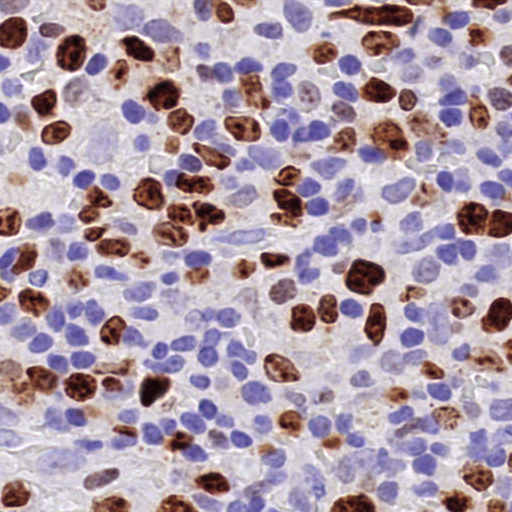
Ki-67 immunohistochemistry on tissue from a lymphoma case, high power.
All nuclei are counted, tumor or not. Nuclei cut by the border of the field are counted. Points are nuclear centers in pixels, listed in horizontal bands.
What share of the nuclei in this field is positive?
38%: 104 of 274.
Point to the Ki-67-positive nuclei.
(11, 5) (13, 33) (51, 28) (72, 52) (95, 4) (137, 48) (169, 59) (202, 9) (225, 14) (245, 2)
(321, 51) (375, 14) (379, 42) (419, 2) (479, 35) (486, 3) (505, 55) (23, 121) (43, 101) (75, 91)
(117, 73) (163, 94) (180, 120) (204, 73) (243, 127) (254, 92) (307, 94) (343, 111) (376, 91) (407, 99)
(426, 126) (477, 112) (499, 97) (16, 178) (55, 132) (172, 144) (194, 183) (210, 154) (287, 175) (344, 140)
(388, 138) (9, 220) (57, 249) (89, 213) (94, 233) (97, 196) (114, 246) (149, 193) (170, 233) (180, 212)
(206, 214) (285, 219) (286, 200) (424, 194) (472, 218) (500, 223) (4, 292) (25, 258) (33, 301) (77, 278)
(138, 260) (196, 275) (244, 268) (274, 258) (283, 290) (301, 316) (327, 306) (340, 265) (363, 276) (411, 292)
(461, 307) (496, 315) (9, 369) (42, 379) (112, 330) (112, 383) (113, 367) (279, 368) (375, 323) (431, 370)
(486, 359) (508, 349) (22, 393) (80, 386) (124, 429) (152, 387) (179, 440) (228, 439) (289, 422) (324, 396)
(331, 442) (396, 394) (404, 429) (445, 415) (14, 493) (101, 478) (110, 504) (175, 503) (211, 482) (256, 488)
(353, 503) (456, 501) (476, 475) (494, 505)
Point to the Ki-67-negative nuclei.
(3, 62) (36, 47) (96, 63) (126, 16) (162, 31) (203, 49) (268, 29) (297, 15) (337, 1) (403, 55)
(416, 27) (433, 62) (438, 36) (455, 19) (468, 59) (501, 16) (3, 111) (12, 86) (131, 110) (152, 117)
(223, 72) (231, 96) (247, 64) (280, 90) (283, 70) (293, 116) (345, 91) (348, 64) (412, 74) (446, 82)
(450, 116) (453, 97) (36, 157) (64, 165) (83, 178) (101, 142) (109, 181) (142, 142) (158, 163) (171, 176)
(189, 162) (205, 128) (226, 148) (228, 181) (243, 164) (264, 155) (279, 129) (300, 135) (307, 186) (318, 130)
(328, 166) (342, 189) (369, 153) (398, 189) (423, 152) (445, 180) (456, 146) (462, 178) (487, 155) (491, 189)
(503, 131) (505, 176) (39, 221) (66, 222) (76, 250) (127, 228) (241, 196) (241, 235) (316, 206) (325, 244)
(341, 234) (358, 225) (377, 226) (412, 221) (413, 243) (446, 231) (447, 253) (465, 247) (499, 250) (6, 276)
(7, 257) (8, 313) (38, 277) (55, 317) (74, 309) (94, 311) (109, 273) (139, 291) (143, 312) (169, 256)
(170, 278) (173, 298) (192, 319) (197, 257) (208, 313) (228, 317) (247, 299) (304, 257) (308, 275) (350, 306)
(413, 311) (426, 269) (468, 288) (486, 272) (22, 329) (40, 343) (57, 361) (75, 336) (82, 359) (132, 337)
(160, 349) (167, 363) (183, 343) (199, 381) (207, 357) (212, 336) (238, 370) (239, 351) (361, 352) (361, 378)
(391, 361) (412, 336) (415, 356) (437, 323) (457, 381) (460, 353) (7, 415) (8, 438) (56, 418) (75, 417)
(90, 444) (121, 442) (128, 415) (151, 433) (167, 424) (192, 421) (207, 408) (224, 421) (256, 393) (261, 424)
(294, 397) (319, 426) (343, 422) (354, 439) (399, 414) (410, 444) (426, 425) (438, 391) (470, 408) (477, 443)
(501, 410) (502, 434) (60, 461) (193, 452) (207, 502) (236, 506) (256, 504) (275, 458) (276, 477) (297, 498)
(313, 479) (345, 469) (383, 458) (388, 490) (425, 464) (425, 487) (440, 449) (496, 458) (503, 484) (509, 461)